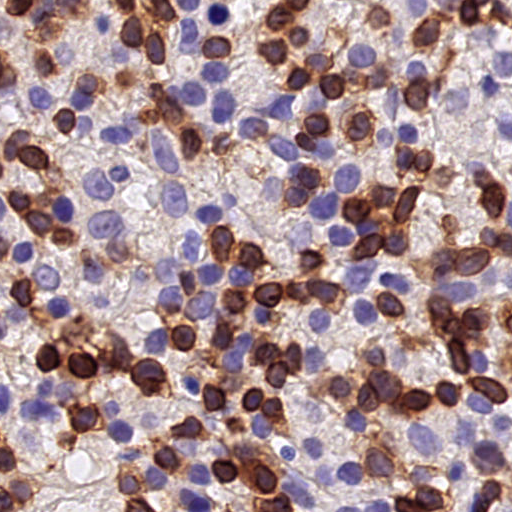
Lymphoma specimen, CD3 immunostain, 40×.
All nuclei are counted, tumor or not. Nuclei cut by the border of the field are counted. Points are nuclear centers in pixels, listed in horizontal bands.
Positive:
(18, 6), (43, 62), (126, 4), (131, 32), (155, 48), (162, 10), (216, 47), (274, 51), (277, 18), (297, 4)
(299, 35), (316, 62), (378, 16), (425, 32), (468, 12), (6, 71), (64, 120), (87, 83), (148, 115), (155, 91)
(170, 110), (254, 127), (298, 78), (316, 123), (331, 85), (359, 126), (417, 93), (15, 142), (34, 157), (191, 144)
(220, 143), (304, 142), (309, 177), (403, 158), (424, 160), (18, 200), (38, 221), (62, 237), (117, 248), (221, 243)
(251, 255), (295, 196), (355, 209), (367, 245), (382, 196), (396, 244), (405, 203), (493, 198), (21, 292), (187, 281)
(234, 300), (268, 294), (298, 292), (310, 260), (323, 290), (389, 304), (472, 259), (475, 318), (47, 358), (82, 364)
(120, 353), (147, 371), (183, 336), (222, 335), (264, 351), (275, 374), (292, 356), (375, 356), (458, 355), (84, 418)
(187, 427), (212, 397), (252, 398), (272, 407), (338, 386), (367, 398), (385, 385), (415, 399), (446, 392), (489, 388)
(5, 501), (6, 458), (21, 490), (128, 485), (138, 505), (166, 458), (224, 470), (264, 478), (276, 503), (379, 463)
(407, 504), (419, 474), (430, 496), (486, 496), (490, 452)
56% of the counted nuclei are positive (95 positive).